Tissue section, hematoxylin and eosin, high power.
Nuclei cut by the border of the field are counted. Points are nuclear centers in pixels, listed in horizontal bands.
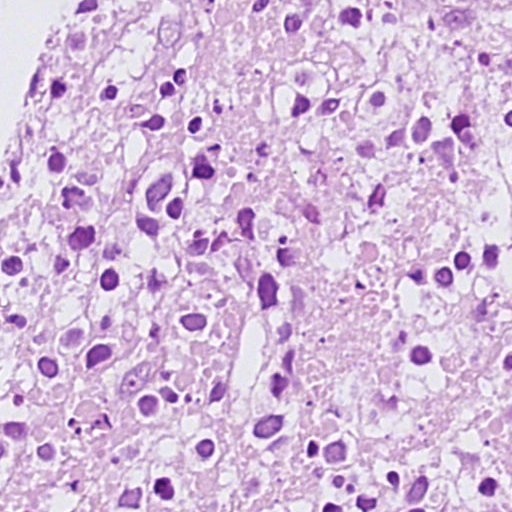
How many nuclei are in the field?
The field holds 92 nuclei.
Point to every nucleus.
(77, 40) (86, 5) (168, 33) (259, 5) (291, 22) (350, 16) (389, 17) (458, 17) (484, 58) (57, 88)
(111, 91) (134, 110) (154, 122) (166, 88) (179, 76) (194, 124) (299, 105) (329, 104) (377, 98) (459, 122)
(508, 118) (14, 172) (57, 162) (131, 186) (158, 190) (202, 171) (262, 148) (366, 148) (396, 137) (421, 129)
(443, 148) (70, 195) (81, 236) (111, 251) (147, 224) (174, 207) (198, 246) (219, 240) (245, 221) (282, 239)
(311, 213) (368, 252) (377, 196) (490, 255) (11, 265) (16, 319) (60, 263) (109, 279) (154, 281) (245, 269)
(267, 290) (285, 257) (417, 273) (444, 275) (461, 259) (482, 306) (47, 366) (71, 337) (97, 354) (105, 322)
(136, 378) (154, 331) (164, 374) (193, 320) (278, 383) (283, 331) (287, 360) (420, 354) (508, 361) (15, 429)
(17, 399) (74, 425) (101, 421) (147, 404) (168, 394) (205, 446) (216, 392) (267, 425) (1, 449) (46, 451)
(130, 497) (163, 487) (311, 448) (331, 507) (334, 451) (338, 480) (349, 488) (365, 502) (393, 477) (416, 510)
(417, 489) (487, 486)